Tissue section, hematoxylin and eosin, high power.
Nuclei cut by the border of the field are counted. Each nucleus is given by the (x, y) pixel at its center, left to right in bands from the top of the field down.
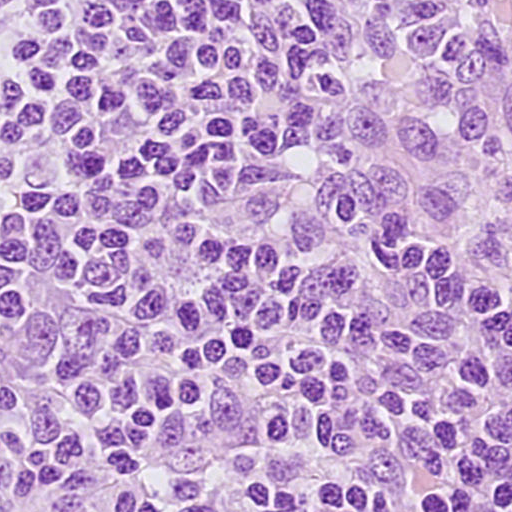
Nuclei:
(25, 49) (44, 2) (51, 19) (56, 51) (83, 60) (97, 15) (97, 41) (123, 3) (136, 34) (164, 16)
(177, 53) (195, 14) (207, 54) (225, 10) (232, 57) (264, 31) (284, 15) (296, 60) (303, 34) (319, 11)
(337, 37) (380, 32) (425, 9) (425, 39) (452, 48) (491, 43) (11, 93) (31, 114) (41, 79) (65, 115)
(79, 87) (109, 98) (149, 95) (161, 71) (171, 121) (206, 90) (219, 126) (240, 90) (249, 125) (266, 74)
(301, 113) (330, 84) (366, 126) (438, 84) (465, 96) (471, 67) (472, 124) (507, 108) (5, 167) (11, 132)
(83, 137) (89, 163) (103, 183) (130, 168) (153, 149) (165, 165) (184, 179) (188, 139) (198, 155) (223, 176)
(224, 151) (263, 141) (263, 174) (295, 136) (329, 128) (340, 152) (378, 184) (417, 138) (491, 145) (503, 189)
(12, 223) (12, 250) (35, 200) (45, 245) (66, 204) (85, 238) (98, 203) (113, 237) (131, 214) (148, 196)
(154, 247) (185, 232) (210, 250) (238, 255) (262, 205) (306, 230) (329, 192) (345, 207) (393, 228) (436, 203)
(5, 275) (10, 304) (66, 265) (96, 271) (109, 296) (120, 260) (150, 305) (188, 315) (215, 302) (235, 280)
(244, 303) (265, 257) (269, 314) (287, 278) (312, 292) (344, 278) (385, 256) (395, 292) (411, 256) (417, 286)
(438, 262) (449, 289) (482, 299) (41, 333) (76, 339) (103, 325) (127, 342) (164, 341) (191, 358) (214, 350)
(234, 367) (241, 336) (260, 351) (267, 372) (288, 382) (307, 360) (332, 326) (337, 371) (361, 330) (395, 340)
(401, 376) (428, 355) (432, 325) (473, 371) (497, 321) (503, 368) (507, 334) (6, 398) (12, 441) (44, 424)
(86, 397) (109, 436) (124, 392) (135, 435) (142, 417) (161, 391) (172, 429) (188, 391) (225, 408) (276, 427)
(301, 422) (312, 389) (323, 429) (339, 392) (341, 443) (366, 384) (373, 425) (392, 402) (420, 447) (421, 410)
(445, 433) (459, 400) (478, 446) (498, 428) (24, 482) (36, 457) (49, 474) (67, 502) (68, 448) (76, 480)
(122, 462) (125, 502) (147, 507) (186, 490) (187, 458) (198, 508) (243, 464) (257, 493) (281, 470) (284, 502)
(331, 494) (356, 497) (379, 502) (386, 469) (434, 503) (459, 500) (470, 471) (496, 458) (503, 494)
The field holds 189 nuclei.